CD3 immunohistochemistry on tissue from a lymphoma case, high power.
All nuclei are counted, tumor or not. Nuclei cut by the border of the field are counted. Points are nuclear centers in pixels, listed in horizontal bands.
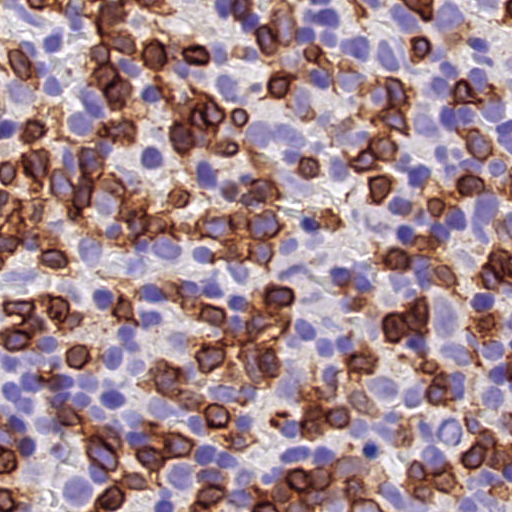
CD3-positive cells: 105 of 272 (39%)
Positive:
(40, 3), (99, 53), (111, 15), (122, 43), (147, 1), (154, 54), (196, 53), (239, 7), (266, 39), (284, 28)
(311, 51), (420, 6), (420, 45), (508, 8), (19, 64), (105, 76), (120, 89), (198, 119), (213, 112), (239, 116)
(278, 86), (394, 91), (395, 120), (463, 92), (6, 172), (33, 128), (36, 161), (87, 160), (111, 187), (116, 129)
(180, 138), (228, 190), (230, 148), (263, 190), (307, 166), (363, 160), (378, 186), (383, 147), (469, 184), (478, 143)
(3, 196), (8, 243), (82, 193), (177, 197), (214, 226), (262, 223), (262, 252), (330, 219), (425, 242), (434, 206)
(18, 307), (54, 257), (58, 308), (74, 319), (124, 310), (212, 315), (279, 295), (396, 259), (417, 313), (444, 274)
(489, 277), (501, 261), (17, 339), (77, 355), (169, 379), (209, 357), (252, 366), (257, 322), (269, 361), (362, 362)
(394, 326), (429, 365), (67, 416), (177, 443), (190, 400), (216, 415), (241, 440), (311, 424), (336, 417), (358, 399)
(436, 393), (471, 424), (486, 438), (5, 499), (6, 461), (101, 452), (110, 498), (136, 481), (150, 457), (198, 507)
(210, 494), (265, 507), (281, 492), (296, 507), (298, 479), (316, 497), (320, 478), (346, 466), (354, 486), (364, 505)
(415, 471), (422, 492), (444, 481), (473, 457), (500, 490)
Negative:
(25, 15), (28, 46), (51, 42), (73, 16), (218, 52), (222, 7), (249, 22), (251, 54), (287, 60), (304, 35)
(320, 1), (323, 17), (328, 37), (355, 47), (371, 2), (386, 55), (404, 19), (437, 54), (448, 15), (477, 44)
(480, 59), (488, 4), (20, 92), (39, 68), (51, 86), (79, 123), (92, 102), (129, 67), (150, 93), (181, 68)
(226, 86), (299, 100), (318, 79), (322, 119), (350, 80), (377, 96), (424, 125), (438, 85), (447, 69), (447, 118)
(465, 115), (477, 78), (493, 110), (6, 128), (60, 184), (68, 162), (102, 147), (128, 175), (150, 157), (206, 174)
(258, 134), (289, 156), (290, 135), (316, 146), (337, 168), (353, 138), (402, 162), (417, 175), (440, 152), (448, 171)
(456, 153), (471, 164), (496, 167), (504, 135), (31, 244), (89, 250), (104, 204), (112, 230), (141, 245), (165, 248)
(201, 254), (288, 246), (308, 224), (399, 205), (404, 234), (438, 230), (455, 218), (478, 231), (486, 207), (508, 223)
(19, 275), (102, 297), (149, 318), (151, 293), (188, 286), (212, 289), (236, 269), (236, 303), (288, 271), (340, 275)
(358, 303), (361, 283), (398, 281), (409, 292), (419, 261), (424, 278), (443, 317), (481, 302), (9, 362), (29, 382)
(33, 357), (46, 343), (54, 361), (61, 383), (87, 382), (112, 356), (124, 332), (131, 346), (136, 366), (177, 341)
(235, 324), (304, 329), (324, 346), (328, 323), (328, 372), (343, 343), (416, 343), (454, 353), (471, 341), (493, 350)
(497, 374), (11, 391), (16, 423), (24, 404), (26, 446), (42, 424), (58, 399), (80, 401), (96, 412), (112, 399)
(131, 418), (135, 438), (160, 407), (195, 424), (224, 392), (243, 422), (247, 392), (288, 429), (358, 427), (380, 388)
(383, 431), (390, 417), (412, 397), (424, 430), (449, 432), (456, 384), (491, 398), (76, 492), (97, 474), (163, 492)
(163, 506), (180, 476), (203, 453), (210, 475), (225, 459), (239, 498), (243, 477), (272, 474), (293, 453), (323, 455)
(370, 450), (391, 495), (432, 457), (466, 505), (480, 479), (488, 501), (507, 472)